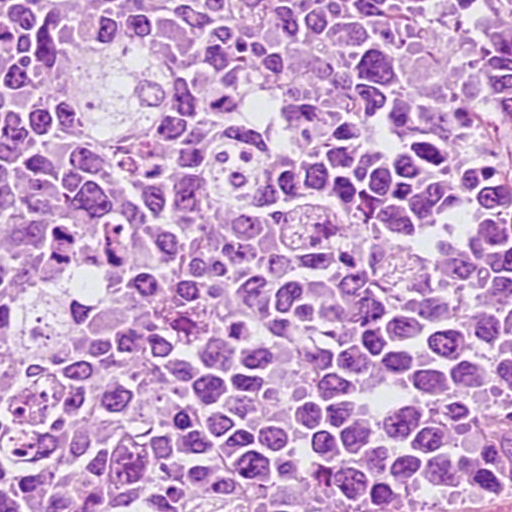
Tissue section, hematoxylin and eosin, high power.
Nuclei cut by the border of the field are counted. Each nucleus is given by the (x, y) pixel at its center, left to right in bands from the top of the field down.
The field holds 205 nuclei.
Nuclei:
(5, 35) (21, 15) (23, 43) (24, 60) (46, 39) (64, 33) (106, 29) (138, 24) (192, 16) (214, 3)
(215, 57) (222, 33) (240, 44) (250, 2) (257, 48) (272, 62) (286, 19) (315, 20) (334, 7) (347, 33)
(366, 7) (378, 1) (386, 34) (414, 47) (464, 2) (500, 63) (501, 43) (1, 99) (11, 118) (14, 77)
(39, 120) (64, 114) (149, 92) (170, 127) (182, 97) (224, 104) (228, 78) (290, 112) (308, 110) (320, 68)
(342, 80) (370, 97) (374, 66) (400, 112) (462, 115) (468, 88) (500, 82) (506, 106) (2, 172) (8, 152)
(14, 133) (34, 184) (38, 164) (70, 180) (84, 159) (127, 164) (145, 149) (154, 171) (189, 156) (193, 136)
(221, 156) (237, 178) (244, 155) (246, 136) (286, 181) (315, 175) (339, 156) (343, 188) (345, 130) (364, 164)
(379, 180) (401, 190) (405, 166) (426, 151) (469, 178) (487, 171) (5, 197) (27, 233) (61, 234) (91, 199)
(111, 232) (132, 212) (153, 198) (166, 241) (187, 192) (232, 253) (245, 225) (265, 195) (276, 214) (307, 225)
(368, 203) (376, 255) (396, 218) (418, 206) (434, 192) (445, 247) (447, 202) (476, 247) (492, 232) (494, 195)
(3, 314) (59, 257) (78, 311) (112, 256) (144, 283) (187, 289) (196, 266) (214, 290) (218, 267) (252, 297)
(254, 282) (278, 264) (286, 295) (304, 312) (316, 259) (317, 287) (332, 312) (346, 259) (352, 282) (368, 309)
(422, 284) (430, 308) (456, 267) (482, 275) (494, 261) (501, 288) (508, 259) (33, 369) (77, 370) (98, 346)
(108, 320) (125, 343) (159, 345) (179, 369) (182, 324) (217, 353) (235, 328) (245, 381) (258, 359) (279, 327)
(319, 357) (339, 335) (351, 359) (373, 340) (397, 361) (403, 326) (428, 380) (447, 343) (466, 374) (486, 327)
(505, 346) (505, 370) (507, 323) (29, 406) (45, 445) (57, 423) (73, 400) (79, 443) (115, 399) (160, 446)
(181, 420) (194, 441) (208, 388) (218, 423) (238, 438) (239, 404) (270, 393) (271, 436) (308, 414) (321, 441)
(334, 386) (338, 412) (354, 435) (402, 421) (427, 438) (456, 409) (462, 428) (495, 390) (507, 445) (509, 415)
(1, 473) (6, 503) (30, 482) (56, 502) (92, 499) (97, 462) (123, 499) (127, 461) (161, 503) (172, 470)
(174, 493) (198, 472) (223, 486) (251, 464) (261, 507) (284, 467) (322, 475) (350, 481) (376, 459) (381, 493)
(404, 465) (438, 468) (464, 462) (488, 453) (488, 481)